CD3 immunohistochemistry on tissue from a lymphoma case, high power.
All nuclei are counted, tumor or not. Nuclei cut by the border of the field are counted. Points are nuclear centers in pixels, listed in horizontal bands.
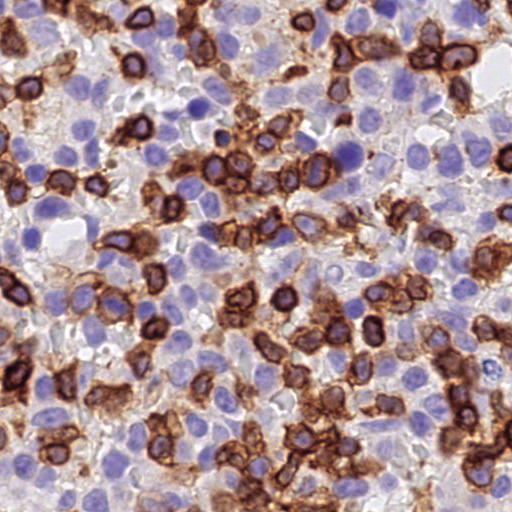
Positive:
(12, 40) (56, 5) (86, 19) (140, 18) (196, 44) (301, 21) (335, 4) (342, 51) (378, 47) (423, 57)
(430, 35) (456, 56) (1, 101) (28, 87) (134, 65) (139, 127) (246, 116) (277, 126) (340, 88) (459, 88)
(2, 140) (5, 172) (17, 190) (61, 178) (95, 184) (149, 190) (215, 170) (235, 183) (239, 162) (264, 141)
(264, 183) (288, 178) (316, 171) (505, 159) (118, 240) (144, 244) (171, 206) (220, 231) (244, 238) (268, 224)
(307, 224) (346, 220) (396, 213) (412, 211) (440, 239) (506, 212) (6, 278) (17, 294) (113, 304) (154, 277)
(231, 319) (241, 298) (283, 298) (377, 292) (401, 302) (417, 286) (484, 257) (3, 334) (18, 374) (141, 363)
(154, 328) (268, 347) (294, 375) (309, 340) (337, 331) (362, 367) (373, 331) (407, 350) (438, 337) (449, 363)
(470, 368) (484, 328) (1, 436) (66, 384) (69, 433) (98, 394) (160, 446) (172, 423) (200, 386) (253, 436)
(299, 436) (331, 398) (344, 447) (389, 403) (450, 438) (458, 393) (467, 416) (490, 447) (498, 406) (508, 432)
(57, 452) (232, 453) (248, 486) (255, 500) (289, 468) (310, 509) (480, 472)
Negative:
(1, 5) (28, 10) (44, 31) (142, 37) (165, 24) (177, 50) (227, 44) (252, 15) (266, 59) (320, 29)
(357, 21) (386, 7) (468, 16) (77, 86) (99, 92) (197, 107) (217, 89) (277, 95) (309, 93) (365, 77)
(369, 119) (403, 84) (431, 102) (499, 124) (20, 149) (34, 173) (64, 155) (82, 130) (91, 152) (154, 154)
(166, 132) (191, 187) (222, 137) (304, 141) (347, 155) (353, 184) (381, 164) (417, 156) (449, 161) (478, 152)
(12, 251) (31, 237) (51, 207) (90, 227) (209, 204) (281, 239) (485, 220) (37, 317) (55, 301) (81, 297)
(104, 259) (145, 309) (172, 314) (175, 267) (186, 295) (204, 256) (290, 260) (309, 280) (333, 275) (353, 306)
(365, 268) (424, 260) (451, 319) (459, 260) (463, 288) (56, 335) (83, 375) (93, 330) (177, 342) (180, 371)
(211, 361) (265, 377) (287, 329) (336, 359) (386, 367) (405, 330) (414, 375) (464, 340) (490, 368) (43, 388)
(50, 418) (136, 436) (195, 424) (219, 433) (223, 399) (233, 426) (283, 399) (381, 424) (420, 422) (437, 407)
(4, 467) (25, 465) (46, 476) (68, 499) (96, 501) (115, 463) (153, 506) (170, 499) (205, 458) (230, 478)
(259, 466) (306, 487) (348, 487) (384, 449) (388, 483) (500, 486)
CD3-positive cells: 97 of 203 (48%)